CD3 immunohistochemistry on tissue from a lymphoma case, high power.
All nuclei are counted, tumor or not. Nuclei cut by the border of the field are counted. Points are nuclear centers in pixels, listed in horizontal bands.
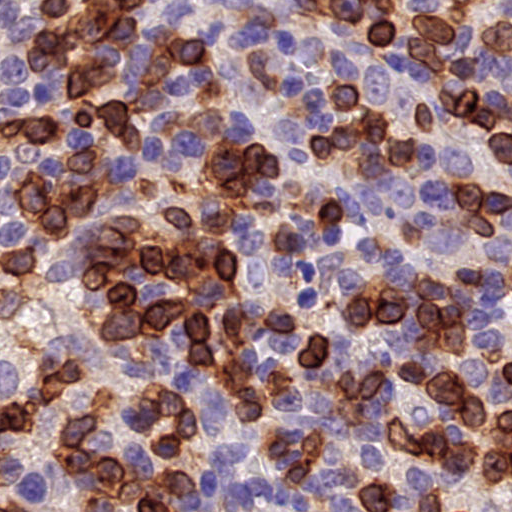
Positive:
(37, 59); (46, 40); (53, 7); (92, 25); (108, 54); (123, 32); (129, 4); (191, 52); (306, 4); (345, 9)
(381, 32); (385, 5); (423, 52); (433, 27); (498, 36); (12, 127); (77, 84); (83, 118); (113, 115); (260, 68)
(345, 96); (374, 125); (422, 117); (446, 101); (464, 66); (465, 102); (484, 118); (41, 130); (81, 161); (131, 138)
(225, 165); (251, 159); (269, 166); (319, 146); (343, 136); (372, 165); (401, 152); (31, 197); (53, 218); (81, 201)
(115, 240); (126, 223); (177, 217); (209, 245); (211, 214); (290, 241); (330, 211); (411, 233); (469, 196); (480, 225)
(498, 202); (20, 261); (95, 275); (121, 293); (151, 258); (156, 317); (179, 265); (225, 264); (358, 311); (388, 311)
(428, 315); (429, 289); (450, 315); (460, 295); (468, 275); (50, 359); (68, 371); (121, 324); (197, 327); (199, 354)
(231, 322); (279, 322); (314, 352); (412, 372); (452, 339); (507, 372); (10, 418); (50, 388); (77, 430); (138, 418)
(166, 446); (168, 402); (186, 423); (245, 392); (249, 410); (312, 444); (348, 384); (371, 384); (402, 436); (434, 442)
(444, 389); (472, 412); (505, 421); (79, 456); (103, 506); (110, 469); (128, 491); (151, 505); (178, 482); (277, 448)
(297, 473); (373, 498); (430, 503); (452, 470); (492, 467)
43% of the counted nuclei are positive (105 positive).